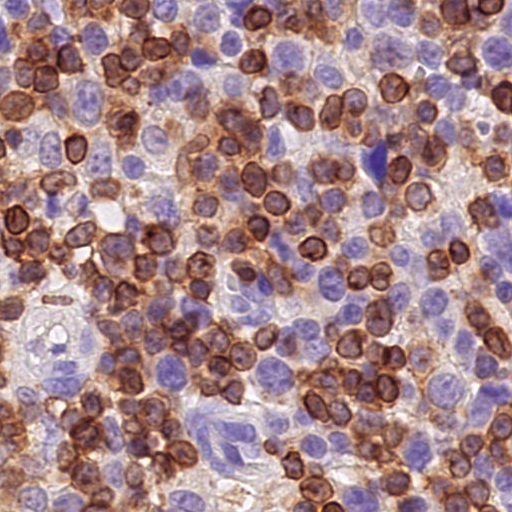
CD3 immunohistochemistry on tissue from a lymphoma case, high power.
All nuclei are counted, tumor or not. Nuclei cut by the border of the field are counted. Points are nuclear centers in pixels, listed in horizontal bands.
CD3-positive cells: 171 of 252 (68%)
Positive:
(37, 50); (38, 21); (68, 59); (78, 2); (100, 3); (129, 59); (135, 7); (155, 48); (179, 40); (252, 61)
(257, 17); (280, 9); (295, 24); (353, 39); (429, 23); (455, 11); (461, 63); (489, 5); (16, 105); (22, 71)
(45, 78); (55, 105); (113, 69); (114, 117); (130, 85); (151, 75); (196, 103); (233, 120); (269, 101); (290, 83)
(300, 116); (311, 89); (331, 112); (354, 100); (354, 126); (393, 87); (427, 111); (503, 96); (1, 147); (13, 137)
(57, 180); (75, 147); (104, 188); (127, 129); (184, 167); (196, 143); (205, 167); (229, 179); (230, 145); (253, 135)
(253, 178); (274, 143); (282, 172); (325, 170); (345, 171); (372, 135); (399, 170); (433, 150); (494, 167); (504, 132)
(13, 244); (16, 219); (37, 243); (59, 253); (81, 234); (117, 244); (157, 239); (205, 205); (208, 236); (234, 240)
(259, 226); (276, 203); (279, 246); (296, 222); (313, 215); (313, 248); (331, 230); (381, 233); (418, 195); (429, 238)
(458, 250); (483, 214); (10, 307); (31, 269); (56, 299); (69, 270); (103, 288); (125, 295); (145, 266); (161, 307)
(176, 270); (199, 264); (199, 287); (239, 304); (246, 273); (250, 293); (258, 317); (264, 285); (278, 278); (303, 270)
(331, 284); (341, 264); (349, 314); (358, 278); (378, 316); (380, 274); (438, 264); (477, 314); (1, 380); (106, 364)
(109, 327); (127, 355); (130, 380); (132, 323); (154, 340); (180, 347); (183, 327); (197, 352); (219, 364); (220, 341)
(242, 355); (266, 337); (286, 340); (329, 383); (350, 344); (352, 380); (367, 371); (374, 353); (394, 357); (421, 361)
(497, 342); (56, 407); (86, 434); (92, 405); (130, 406); (133, 426); (155, 412); (173, 429); (208, 386); (233, 391)
(272, 445); (316, 406); (340, 411); (366, 392); (368, 421); (387, 388); (393, 435); (471, 445); (501, 425); (13, 477)
(66, 454); (85, 476); (97, 508); (103, 495); (133, 473); (139, 448); (161, 465); (183, 452); (292, 464); (303, 507)
(315, 489); (332, 508); (369, 448); (397, 482); (412, 505); (440, 484); (455, 503); (459, 464); (478, 492); (488, 509)
(500, 452)
Negative:
(3, 38); (17, 7); (59, 35); (95, 38); (164, 9); (201, 59); (206, 16); (230, 43); (236, 19); (237, 4)
(287, 57); (333, 8); (374, 10); (394, 52); (401, 13); (431, 53); (498, 52); (507, 21); (3, 78); (87, 103)
(157, 92); (183, 83); (233, 84); (328, 75); (436, 86); (454, 98); (472, 80); (50, 150); (99, 160); (132, 166)
(155, 139); (377, 162); (445, 131); (53, 206); (83, 206); (133, 223); (164, 211); (334, 200); (355, 247); (372, 204)
(399, 255); (449, 225); (500, 245); (502, 203); (197, 311); (399, 296); (433, 300); (491, 267); (504, 290); (58, 348)
(66, 367); (171, 373); (274, 375); (306, 328); (317, 348); (444, 328); (465, 341); (484, 366); (26, 395); (62, 386)
(112, 433); (205, 443); (241, 431); (279, 425); (302, 416); (314, 446); (339, 439); (409, 389); (444, 389); (479, 412)
(496, 393); (33, 499); (67, 503); (113, 472); (187, 501); (218, 465); (232, 453); (360, 500); (417, 450); (484, 466)
(505, 478)